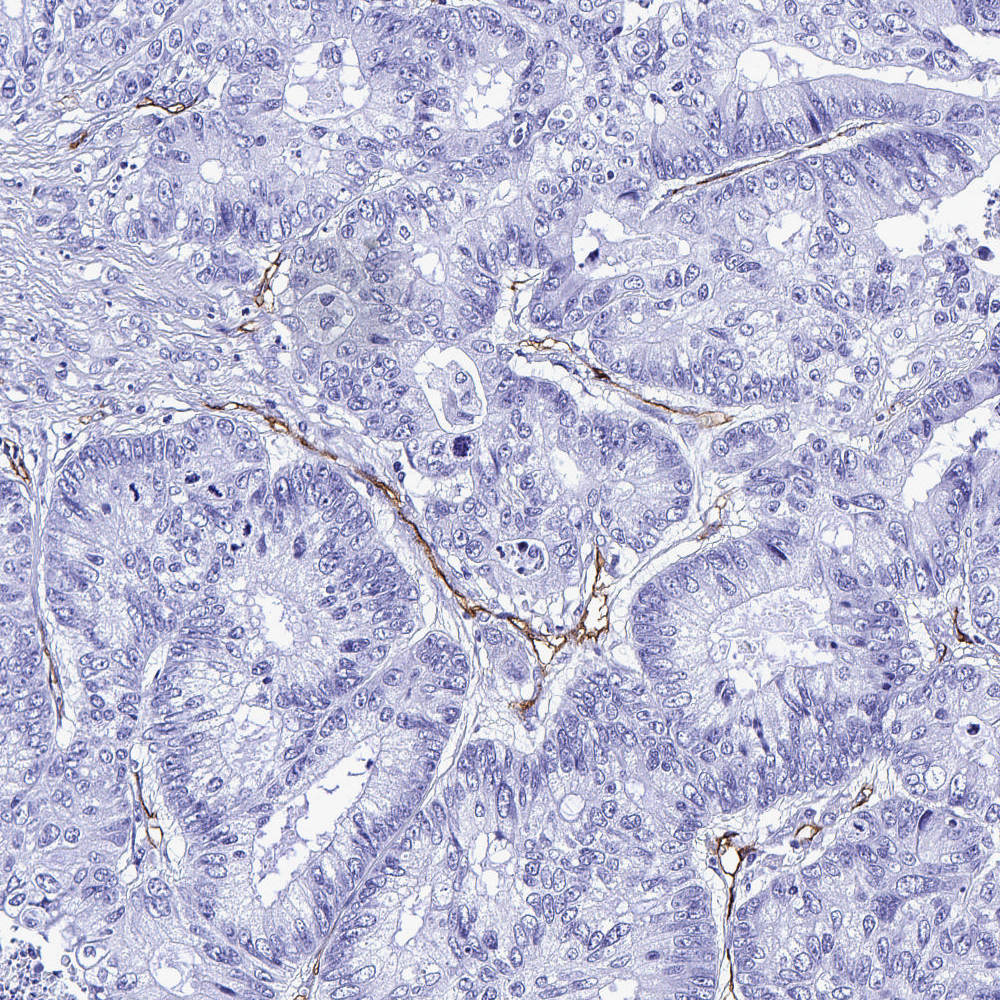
CD34 immunohistochemistry of colorectal cancer; the field is about 0.5 mm wide.
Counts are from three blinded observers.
Vessel count, median: 17
Range across observers: 15 to 22
Microvessel density: about 70 per mm²